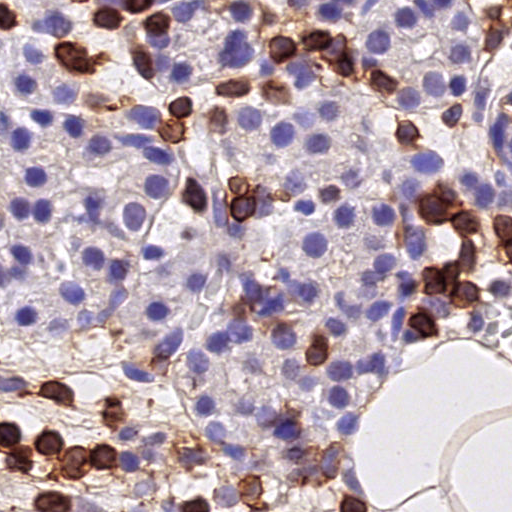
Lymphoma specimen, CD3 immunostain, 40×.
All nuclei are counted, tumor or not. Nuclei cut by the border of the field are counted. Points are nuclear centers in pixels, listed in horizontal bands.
31% of the counted nuclei are positive (44 positive).
Positive:
(7, 16) (77, 57) (107, 17) (137, 5) (143, 61) (157, 22) (281, 48) (316, 39) (335, 50) (492, 38)
(180, 106) (217, 115) (234, 86) (276, 92) (344, 68) (382, 79) (452, 114) (172, 130) (238, 184) (407, 132)
(194, 195) (242, 207) (437, 204) (466, 223) (467, 254) (502, 226) (432, 280) (451, 274) (464, 293) (160, 364)
(317, 350) (422, 323) (9, 433) (48, 442) (58, 392) (113, 413) (19, 458) (52, 501) (73, 462) (101, 455)
(196, 505) (250, 490) (331, 460) (351, 504)